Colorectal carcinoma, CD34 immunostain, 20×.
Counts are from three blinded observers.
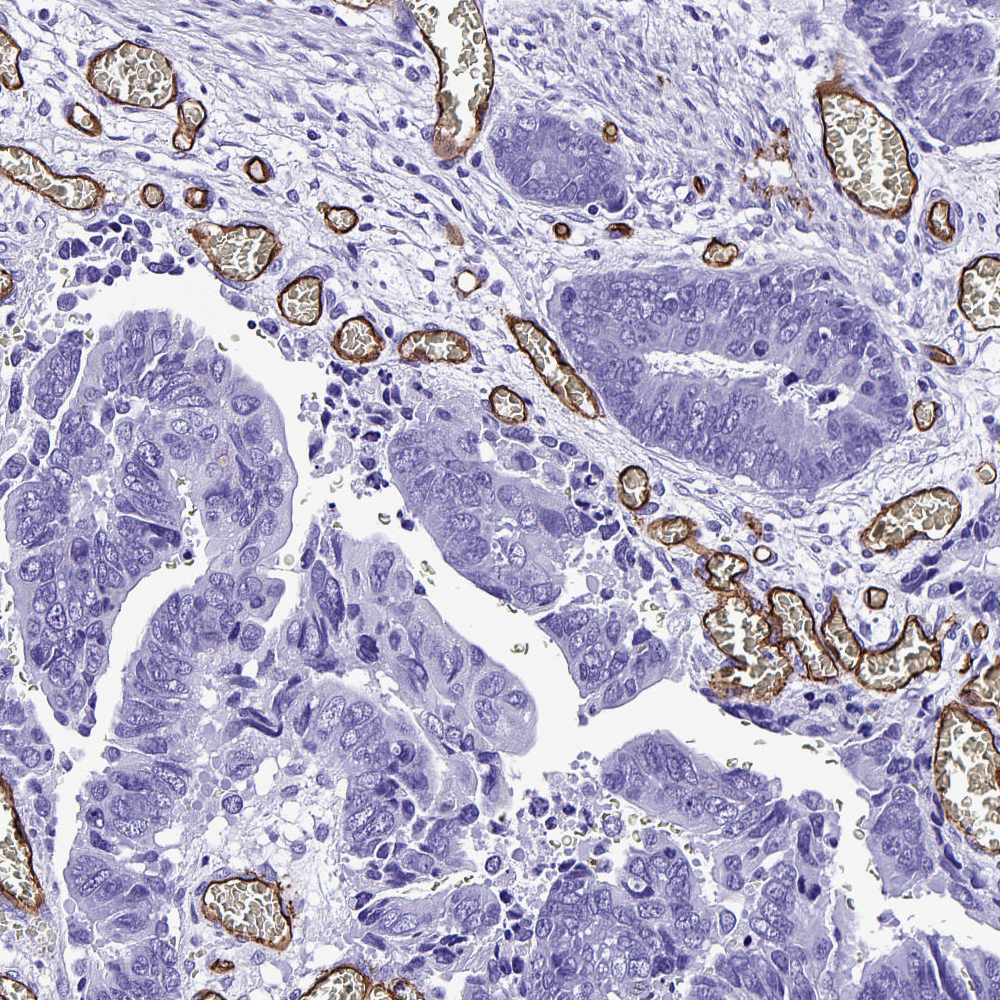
The field holds about 47 CD34-positive vessels, or roughly 190 per mm². The observers' counts ran from 46 to 52.